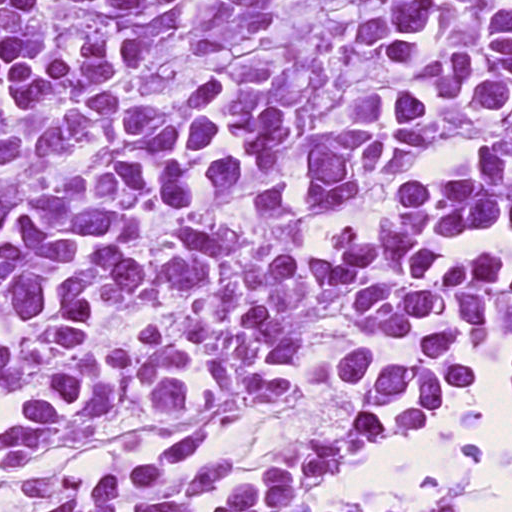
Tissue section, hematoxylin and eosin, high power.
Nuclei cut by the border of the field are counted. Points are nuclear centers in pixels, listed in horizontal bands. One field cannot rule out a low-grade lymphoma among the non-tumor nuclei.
Diffuse large B-cell lymphoma (DLBCL).
123 of 134 nuclei (92%) belong to lymphoma cells.
The typical tumor nucleus covers about 2.3 times the area of a non-tumor nucleus.
Tumor nuclei:
(10, 20), (10, 48), (23, 4), (34, 46), (125, 4), (133, 50), (162, 21), (217, 16), (252, 3), (371, 31)
(399, 50), (411, 14), (500, 21), (501, 45), (505, 63), (19, 72), (30, 92), (57, 68), (76, 121), (96, 72)
(103, 102), (139, 118), (208, 90), (245, 102), (254, 75), (368, 109), (407, 107), (430, 70), (454, 76), (490, 94)
(10, 149), (49, 141), (75, 185), (106, 185), (129, 174), (161, 141), (172, 169), (200, 134), (223, 173), (261, 135)
(325, 165), (352, 138), (372, 154), (409, 137), (458, 189), (490, 164), (9, 200), (9, 251), (50, 206), (63, 250)
(90, 223), (129, 231), (172, 194), (199, 241), (268, 200), (341, 193), (403, 235), (412, 194), (451, 223), (483, 213)
(6, 269), (27, 298), (73, 299), (106, 256), (110, 294), (127, 275), (174, 268), (183, 283), (197, 305), (199, 267)
(253, 276), (255, 316), (280, 296), (282, 267), (319, 269), (351, 264), (370, 296), (418, 303), (422, 262), (453, 276)
(471, 308), (485, 268), (9, 372), (69, 336), (87, 366), (118, 358), (147, 370), (150, 335), (175, 359), (197, 332)
(253, 382), (284, 351), (354, 364), (391, 380), (395, 325), (436, 344), (459, 375), (10, 437), (31, 436), (39, 411)
(65, 386), (99, 401), (169, 394), (278, 385), (367, 423), (411, 418), (430, 394), (16, 457), (36, 487), (66, 506)
(70, 482), (105, 489), (144, 475), (161, 507), (180, 450), (209, 476), (222, 508), (243, 497), (278, 475), (279, 495)
(315, 467), (323, 449), (446, 508)
Non-tumor nuclei:
(85, 50), (97, 50), (207, 45), (259, 21), (445, 15), (279, 80), (396, 160), (148, 294), (220, 375), (428, 481)
(471, 452)